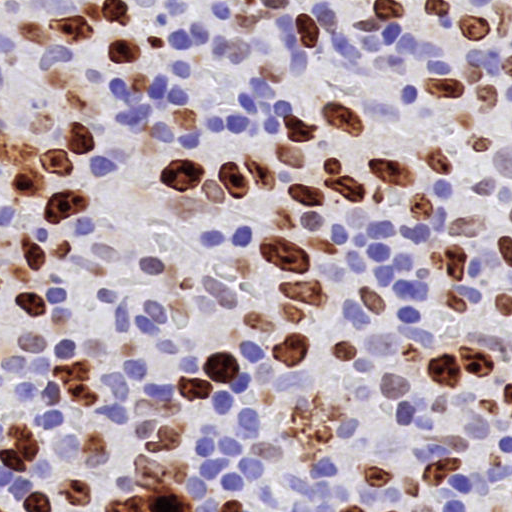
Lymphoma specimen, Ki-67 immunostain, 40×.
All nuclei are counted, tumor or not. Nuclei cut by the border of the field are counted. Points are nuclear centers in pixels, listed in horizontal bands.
Positive:
(34, 32); (71, 28); (91, 11); (113, 9); (123, 51); (154, 41); (237, 49); (245, 20); (265, 13); (276, 2)
(306, 30); (368, 23); (387, 8); (435, 6); (473, 26); (502, 17); (42, 123); (56, 78); (75, 99); (138, 80)
(185, 118); (272, 71); (341, 118); (442, 86); (464, 120); (471, 74); (486, 97); (507, 64); (16, 149); (26, 180)
(56, 161); (78, 138); (182, 174); (212, 191); (232, 179); (258, 172); (288, 156); (297, 128); (332, 166); (345, 187)
(391, 172); (438, 161); (480, 143); (484, 186); (502, 160); (32, 253); (62, 249); (64, 204); (104, 252); (187, 207)
(283, 218); (284, 254); (305, 194); (311, 220); (321, 244); (419, 206); (467, 225); (505, 249); (19, 273); (30, 304)
(60, 315); (88, 265); (151, 265); (219, 292); (242, 266); (290, 312); (302, 291); (372, 299); (436, 259); (454, 261)
(454, 301); (503, 303); (31, 342); (65, 348); (72, 370); (220, 368); (256, 320); (291, 349); (344, 351); (409, 352)
(444, 370); (475, 360); (22, 440); (51, 394); (82, 394); (93, 442); (145, 407); (145, 428); (165, 439); (170, 407)
(193, 388); (322, 434); (393, 386); (439, 404); (450, 440); (489, 406); (508, 393); (11, 459); (36, 502); (75, 491)
(127, 505); (147, 472); (166, 502); (178, 470); (230, 506); (351, 508); (376, 475); (410, 486); (439, 470)
47% of the counted nuclei are positive (109 positive).